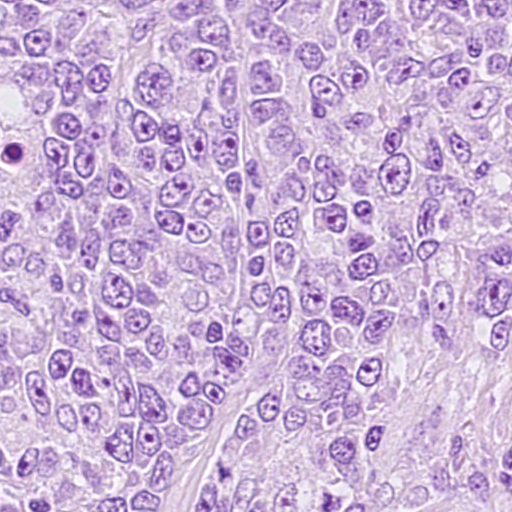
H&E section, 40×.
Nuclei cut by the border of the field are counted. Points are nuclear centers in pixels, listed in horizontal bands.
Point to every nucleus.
(8, 46); (26, 14); (37, 41); (71, 22); (92, 46); (134, 2); (146, 24); (188, 8); (201, 59); (212, 30)
(258, 22); (271, 4); (278, 40); (309, 54); (344, 16); (360, 40); (368, 10); (421, 8); (457, 6); (474, 45)
(495, 6); (497, 63); (32, 73); (42, 101); (67, 80); (67, 126); (98, 77); (123, 109); (143, 126); (155, 84)
(227, 88); (230, 118); (263, 78); (264, 109); (318, 110); (325, 89); (354, 75); (358, 120); (404, 70); (404, 122)
(440, 65); (459, 78); (484, 103); (13, 151); (56, 151); (71, 188); (84, 163); (94, 135); (118, 183); (146, 158)
(168, 133); (173, 158); (175, 189); (196, 142); (225, 150); (233, 181); (252, 172); (280, 139); (295, 187); (302, 164)
(323, 191); (329, 169); (360, 178); (392, 139); (394, 173); (432, 154); (437, 183); (459, 148); (481, 170); (9, 220)
(13, 254); (44, 201); (66, 235); (90, 247); (118, 217); (128, 252); (169, 220); (197, 232); (206, 202); (230, 240)
(257, 232); (283, 252); (286, 222); (334, 217); (359, 242); (362, 208); (399, 245); (426, 249); (427, 216); (464, 196)
(501, 254); (13, 300); (33, 262); (56, 281); (79, 315); (116, 290); (136, 319); (145, 294); (188, 261); (195, 297)
(212, 271); (256, 264); (259, 294); (279, 304); (312, 311); (347, 310); (362, 266); (379, 290); (424, 307); (441, 299)
(493, 297); (60, 363); (67, 332); (82, 383); (105, 324); (108, 354); (136, 357); (154, 339); (182, 346); (213, 332)
(225, 361); (236, 343); (245, 320); (301, 366); (369, 370); (378, 324); (441, 336); (499, 335); (37, 391); (66, 417)
(90, 415); (121, 442); (136, 398); (148, 439); (174, 436); (189, 384); (195, 413); (212, 392); (244, 426); (267, 406)
(294, 418); (310, 389); (337, 385); (373, 437); (456, 445); (27, 461); (39, 505); (47, 462); (112, 504); (144, 500)
(162, 472); (207, 497); (243, 495); (285, 498); (330, 501); (341, 449); (354, 507); (385, 494); (417, 495); (479, 485)
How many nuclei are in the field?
The field holds 160 nuclei.